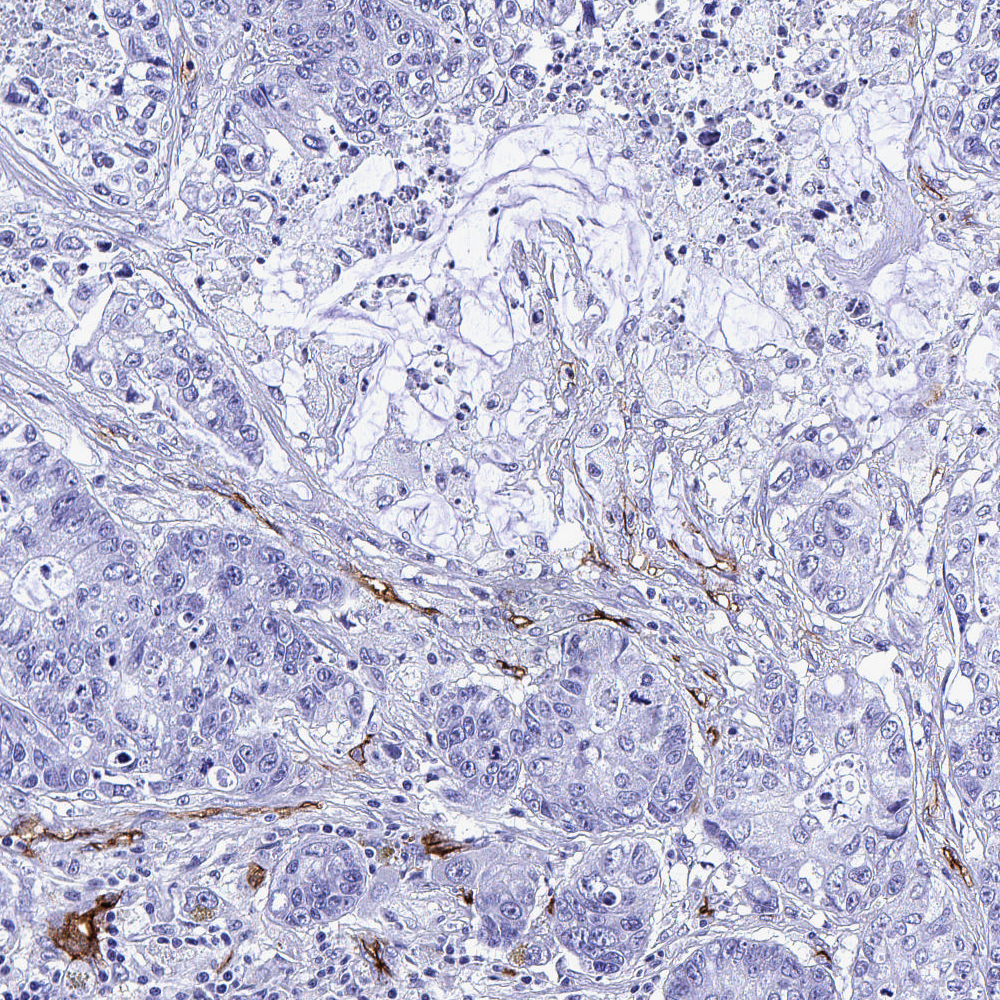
Colorectal carcinoma, CD34 immunostain, 20×.
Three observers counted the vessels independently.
Vessel count, median: 30
Range across observers: 21 to 31
Microvessel density: about 120 per mm²